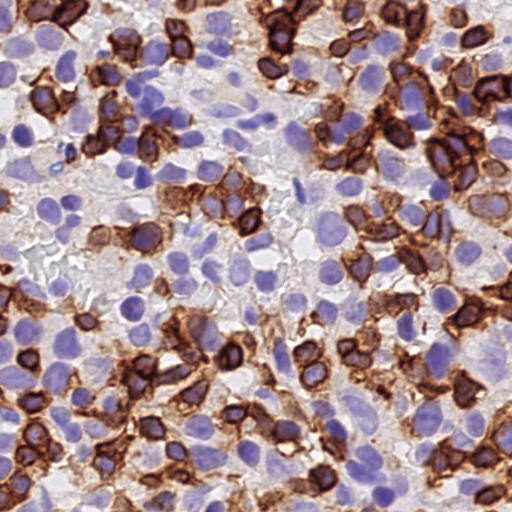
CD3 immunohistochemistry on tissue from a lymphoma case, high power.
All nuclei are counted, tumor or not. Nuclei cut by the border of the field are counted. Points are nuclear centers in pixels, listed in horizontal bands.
Positive:
(38, 10) (70, 11) (124, 34) (126, 53) (175, 25) (182, 47) (186, 4) (214, 2) (274, 16) (280, 38)
(304, 8) (339, 47) (353, 9) (361, 32) (393, 12) (416, 22) (457, 17) (474, 36) (44, 100) (109, 74)
(110, 107) (268, 67) (331, 109) (400, 70) (463, 74) (464, 104) (491, 86) (93, 145) (109, 132) (148, 143)
(232, 180) (321, 130) (334, 161) (361, 164) (362, 136) (398, 133) (441, 159) (457, 144) (466, 176) (475, 139)
(99, 235) (145, 237) (212, 205) (233, 205) (248, 219) (356, 216) (386, 231) (431, 224) (431, 255) (444, 226)
(488, 203) (4, 295) (361, 267) (408, 299) (411, 260) (468, 314) (507, 289) (2, 323) (28, 359) (145, 364)
(171, 374) (192, 354) (203, 332) (229, 356) (307, 352) (314, 373) (346, 344) (357, 360) (33, 402) (35, 432)
(135, 384) (152, 428) (195, 392) (232, 413) (285, 431) (464, 389) (504, 437) (2, 498) (21, 484) (27, 454)
(54, 450) (104, 465) (151, 480) (159, 500) (175, 451) (180, 475) (324, 476) (331, 448) (439, 461) (484, 457)
(491, 493)
44% of the counted nuclei are positive (91 positive).